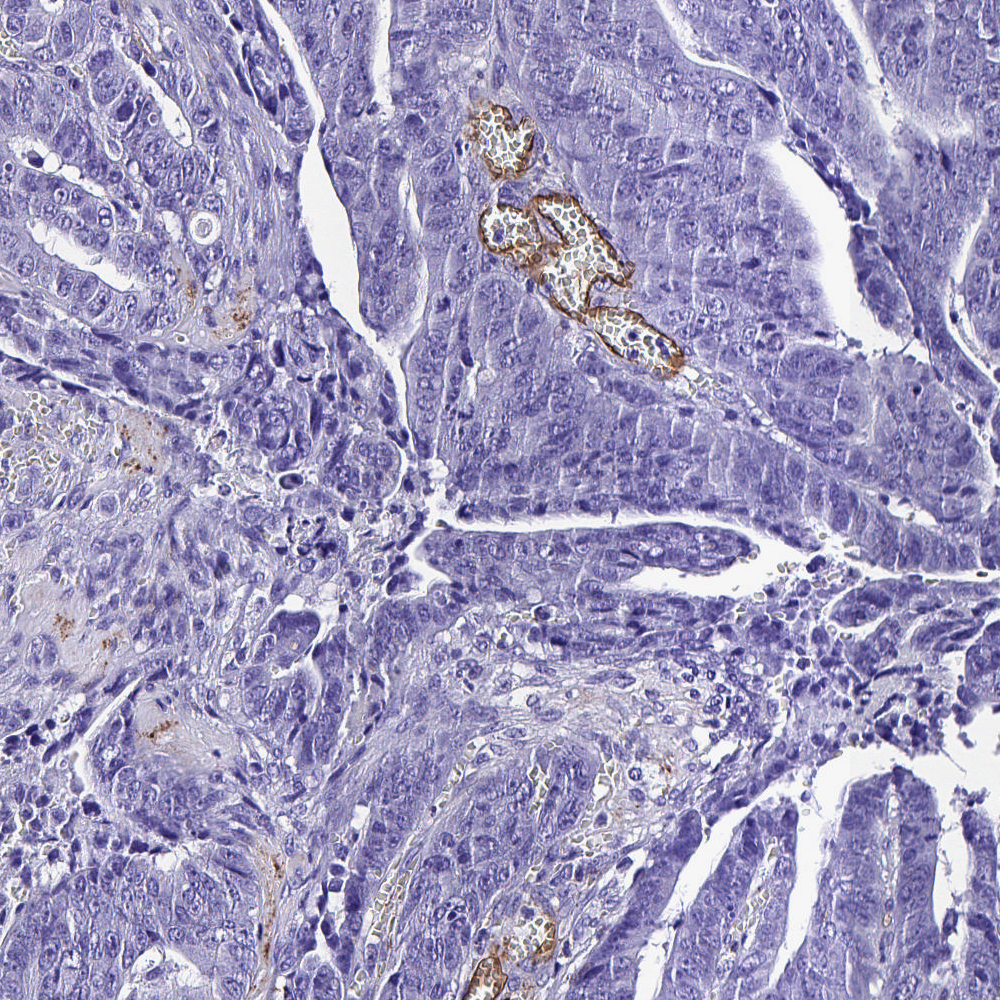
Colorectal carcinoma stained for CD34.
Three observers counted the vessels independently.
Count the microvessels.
About 6 (median of the three counts; range 2 to 7).